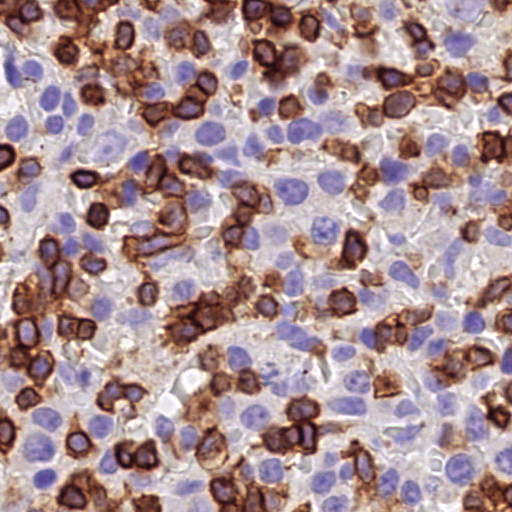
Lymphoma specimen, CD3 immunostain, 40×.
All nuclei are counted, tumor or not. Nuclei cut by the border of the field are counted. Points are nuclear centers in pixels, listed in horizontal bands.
52% of the counted nuclei are positive (111 positive).
Positive:
(17, 25); (29, 10); (66, 52); (67, 9); (93, 5); (123, 34); (152, 3); (178, 34); (201, 41); (256, 8)
(264, 52); (281, 15); (292, 57); (308, 26); (360, 13); (364, 30); (415, 29); (423, 48); (501, 3); (86, 74)
(92, 93); (122, 66); (155, 112); (187, 109); (195, 93); (208, 81); (290, 107); (374, 116); (392, 77); (399, 103)
(449, 85); (505, 101); (508, 66); (5, 154); (30, 166); (85, 177); (155, 171); (172, 185); (194, 166); (349, 152)
(367, 174); (435, 177); (491, 145); (2, 214); (49, 251); (98, 215); (130, 246); (158, 241); (172, 217); (233, 234)
(243, 213); (245, 195); (264, 203); (352, 248); (420, 192); (470, 230); (505, 220); (27, 296); (43, 278); (61, 276)
(77, 288); (92, 262); (148, 292); (178, 312); (204, 317); (209, 297); (228, 297); (266, 305); (341, 301); (415, 315)
(496, 289); (18, 355); (27, 332); (37, 367); (66, 323); (85, 328); (184, 330); (209, 358); (220, 382); (248, 381)
(381, 336); (400, 334); (456, 364); (479, 356); (506, 322); (6, 430); (28, 397); (78, 441); (109, 394); (133, 391)
(272, 439); (292, 435); (302, 408); (309, 434); (387, 384); (498, 416); (509, 391); (72, 495); (82, 479); (97, 496)
(123, 456); (147, 455); (147, 503); (212, 450); (222, 489); (229, 508); (253, 503); (363, 464); (472, 500); (492, 488)
(508, 493)